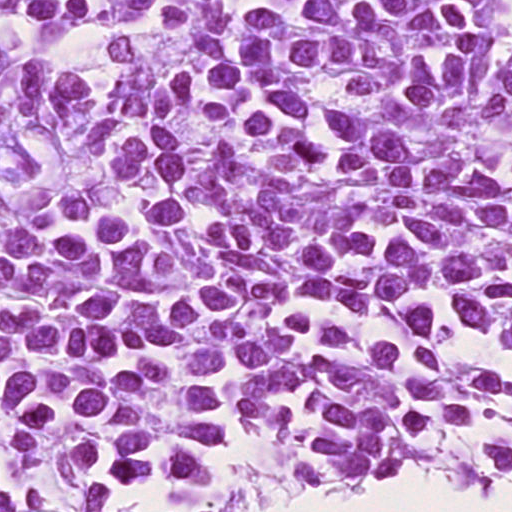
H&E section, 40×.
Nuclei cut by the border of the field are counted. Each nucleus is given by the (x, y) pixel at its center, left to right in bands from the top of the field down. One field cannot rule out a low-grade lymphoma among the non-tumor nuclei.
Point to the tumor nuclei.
(9, 5), (42, 9), (77, 8), (120, 50), (138, 4), (173, 17), (207, 45), (218, 23), (254, 50), (262, 18)
(303, 52), (320, 12), (339, 49), (363, 13), (369, 55), (395, 6), (424, 21), (453, 15), (474, 2), (483, 15)
(32, 79), (67, 92), (134, 106), (162, 107), (181, 85), (214, 111), (223, 76), (258, 124), (264, 76), (288, 103)
(341, 125), (359, 85), (419, 94), (422, 72), (453, 69), (493, 106), (507, 81), (99, 134), (124, 169), (134, 149)
(163, 138), (169, 166), (208, 177), (228, 161), (283, 162), (310, 151), (350, 162), (389, 147), (400, 177), (20, 243)
(68, 247), (76, 209), (111, 229), (166, 212), (217, 235), (241, 236), (267, 202), (277, 238), (343, 222), (361, 243)
(399, 253), (403, 201), (425, 232), (447, 213), (493, 215), (6, 268), (28, 314), (38, 273), (89, 266), (96, 307)
(131, 270), (162, 263), (182, 313), (214, 298), (260, 290), (279, 292), (316, 257), (317, 288), (352, 299), (390, 287)
(419, 274), (460, 268), (469, 310), (498, 290), (4, 348), (10, 322), (42, 337), (56, 382), (76, 343), (103, 341)
(127, 380), (131, 339), (152, 325), (152, 369), (206, 362), (251, 354), (277, 339), (282, 380), (297, 323), (320, 363)
(348, 377), (384, 354), (419, 320), (426, 357), (487, 382), (505, 338), (18, 387), (23, 441), (36, 416), (89, 402)
(124, 416), (131, 442), (201, 398), (205, 433), (247, 408), (329, 446), (339, 415), (369, 444), (373, 419), (413, 421)
(422, 388), (456, 414), (507, 388), (6, 502), (33, 499), (84, 454), (96, 497), (127, 469), (183, 465), (307, 474)
(354, 465), (387, 468), (498, 456)
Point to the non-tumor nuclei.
(475, 54), (140, 76), (397, 110), (435, 178), (467, 191), (485, 182), (238, 286), (246, 261), (352, 282), (488, 413)
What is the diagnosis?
Diffuse large B-cell lymphoma.
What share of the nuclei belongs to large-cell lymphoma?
133 of 143 nuclei (93%) belong to lymphoma cells.
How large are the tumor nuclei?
The typical tumor nucleus covers about 1.4 times the area of a non-tumor nucleus.